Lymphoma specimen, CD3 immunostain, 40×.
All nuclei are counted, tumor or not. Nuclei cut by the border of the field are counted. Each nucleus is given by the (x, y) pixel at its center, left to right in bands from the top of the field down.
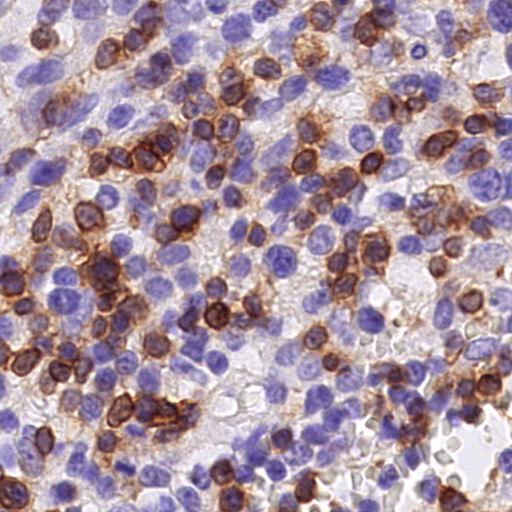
Positive:
(43, 38) (107, 53) (132, 40) (145, 17) (307, 51) (320, 16) (341, 4) (366, 29) (383, 6) (508, 56)
(154, 72) (189, 109) (207, 103) (230, 75) (234, 93) (266, 68) (415, 104) (474, 124) (484, 90) (502, 126)
(17, 160) (98, 166) (120, 157) (145, 156) (146, 191) (163, 142) (204, 129) (214, 176) (228, 128) (275, 177)
(305, 161) (307, 130) (343, 180) (371, 162) (439, 142) (478, 157) (42, 226) (88, 215) (166, 234) (185, 217)
(232, 197) (256, 235) (303, 218) (320, 201) (351, 239) (378, 250) (452, 246) (479, 226) (11, 283) (23, 306)
(42, 258) (103, 272) (106, 301) (215, 288) (216, 315) (253, 307) (337, 261) (344, 285) (437, 265) (470, 300)
(3, 351) (30, 355) (38, 322) (59, 370) (67, 351) (83, 366) (98, 327) (120, 320) (156, 344) (189, 320)
(315, 337) (330, 361) (348, 378) (377, 375) (452, 345) (488, 383) (1, 385) (44, 440) (69, 400) (92, 405)
(106, 441) (120, 410) (146, 408) (166, 434) (186, 412) (281, 437) (412, 430) (415, 403) (464, 388) (469, 413)
(12, 493) (221, 471) (231, 499) (287, 503) (305, 487) (451, 498)
CD3-positive cells: 96 (49% of all counted)